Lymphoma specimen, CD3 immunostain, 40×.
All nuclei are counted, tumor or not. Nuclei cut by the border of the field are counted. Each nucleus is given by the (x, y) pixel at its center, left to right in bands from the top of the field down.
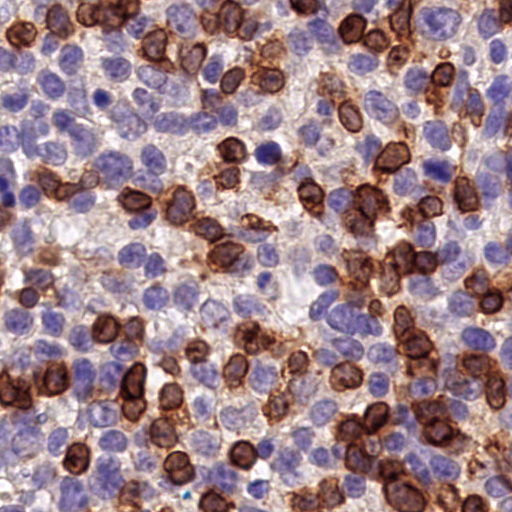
Positive:
(21, 34); (58, 21); (86, 13); (110, 18); (129, 6); (154, 43); (193, 58); (209, 22); (229, 15); (248, 29)
(271, 48); (303, 5); (351, 27); (375, 40); (397, 56); (401, 17); (504, 15); (230, 79); (272, 79); (350, 116)
(443, 73); (475, 101); (47, 180); (66, 189); (228, 176); (232, 149); (393, 156); (135, 202); (180, 205); (208, 228)
(225, 252); (252, 222); (310, 194); (370, 201); (432, 207); (465, 194); (28, 297); (37, 277); (357, 267); (374, 308)
(389, 275); (401, 319); (403, 257); (424, 260); (477, 281); (492, 300); (55, 378); (104, 328); (133, 329); (134, 381)
(170, 364); (197, 349); (236, 368); (251, 336); (297, 361); (345, 376); (414, 343); (477, 364); (11, 392); (133, 407)
(162, 433); (171, 396); (277, 407); (349, 431); (372, 445); (375, 416); (430, 410); (436, 432); (495, 392); (76, 457)
(130, 495); (178, 466); (213, 502); (242, 454); (308, 502); (330, 493); (356, 458); (391, 466); (404, 496); (447, 497)
(472, 504)
Negative:
(4, 58); (24, 61); (40, 13); (49, 43); (70, 58); (136, 27); (182, 20); (299, 41); (321, 30); (360, 63)
(364, 5); (438, 22); (488, 23); (497, 50); (14, 100); (38, 108); (52, 85); (62, 120); (77, 99); (102, 97)
(119, 69); (132, 126); (151, 76); (172, 123); (202, 122); (210, 99); (212, 71); (227, 115); (271, 118); (323, 107)
(380, 106); (410, 109); (416, 76); (460, 88); (495, 118); (498, 88); (2, 184); (8, 137); (28, 138); (52, 152)
(83, 142); (88, 179); (113, 165); (146, 181); (153, 158); (204, 190); (268, 153); (309, 133); (368, 147); (404, 182)
(438, 134); (438, 168); (490, 187); (8, 200); (22, 236); (30, 195); (83, 200); (131, 255); (141, 218); (267, 254)
(339, 198); (424, 233); (449, 252); (473, 222); (494, 252); (69, 299); (155, 265); (156, 298); (187, 296); (213, 312)
(245, 305); (263, 279); (322, 304); (324, 274); (346, 316); (462, 303); (18, 320); (47, 351); (53, 322); (81, 338)
(83, 377); (109, 375); (124, 350); (205, 374); (262, 378); (348, 346); (368, 325); (378, 383); (380, 352); (477, 337)
(506, 352); (27, 441); (57, 439); (101, 414); (113, 440); (201, 408); (202, 443); (237, 415); (265, 447); (302, 438)
(322, 412); (393, 441); (402, 413); (423, 387); (458, 407); (469, 389); (44, 475); (68, 492); (106, 478); (144, 461)
(223, 478); (256, 489); (285, 461); (320, 456); (353, 484); (419, 470); (443, 467); (497, 485); (507, 505)
40% of the counted nuclei are positive (81 of 200).